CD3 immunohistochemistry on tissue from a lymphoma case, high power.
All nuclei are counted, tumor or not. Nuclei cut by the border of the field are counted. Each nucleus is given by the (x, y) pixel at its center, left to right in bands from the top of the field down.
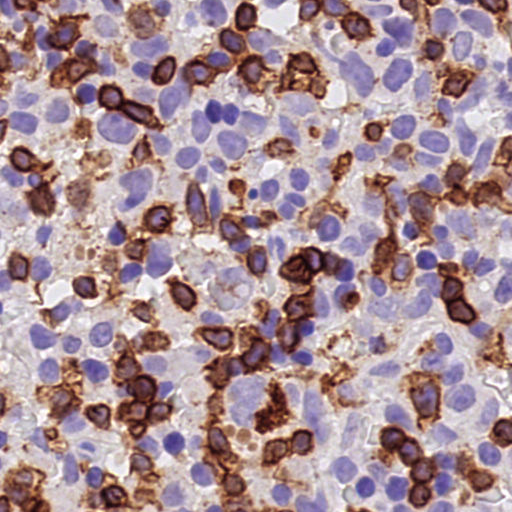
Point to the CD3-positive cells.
(3, 59), (24, 3), (63, 35), (85, 49), (231, 40), (244, 16), (302, 62), (308, 9), (334, 6), (355, 24)
(407, 3), (431, 1), (433, 49), (494, 4), (77, 70), (109, 97), (137, 111), (163, 70), (199, 72), (251, 69)
(317, 86), (457, 82), (2, 129), (21, 158), (140, 151), (236, 185), (279, 147), (373, 131), (453, 174), (499, 160)
(507, 146), (509, 167), (41, 200), (78, 192), (134, 248), (157, 218), (196, 203), (230, 229), (267, 217), (384, 249)
(418, 200), (458, 195), (487, 192), (17, 266), (84, 285), (141, 312), (182, 294), (256, 259), (294, 308), (295, 269)
(312, 259), (330, 261), (447, 268), (450, 288), (460, 311), (72, 376), (125, 367), (154, 339), (218, 337), (218, 373)
(234, 366), (254, 353), (287, 336), (341, 374), (1, 402), (61, 397), (98, 414), (136, 411), (136, 430), (141, 386)
(159, 412), (217, 440), (300, 442), (392, 438), (425, 399), (504, 429), (3, 504), (17, 494), (23, 476), (30, 505)
(113, 496), (140, 462), (232, 484), (275, 450), (409, 451), (419, 494), (422, 471), (479, 479)
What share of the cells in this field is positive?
37% (88 positive).